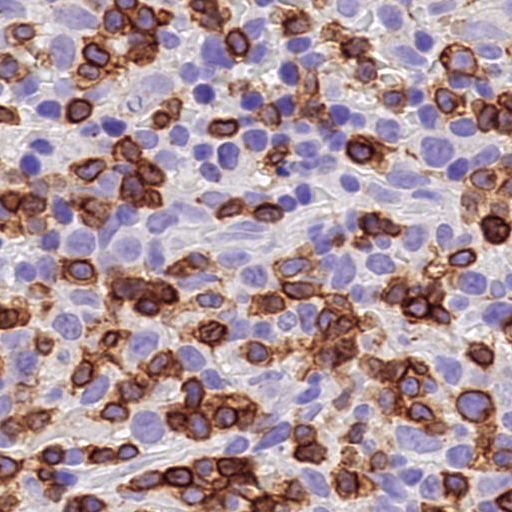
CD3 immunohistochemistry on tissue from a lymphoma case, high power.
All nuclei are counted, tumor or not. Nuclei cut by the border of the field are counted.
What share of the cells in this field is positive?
About 41%, of roughly 240 counted.